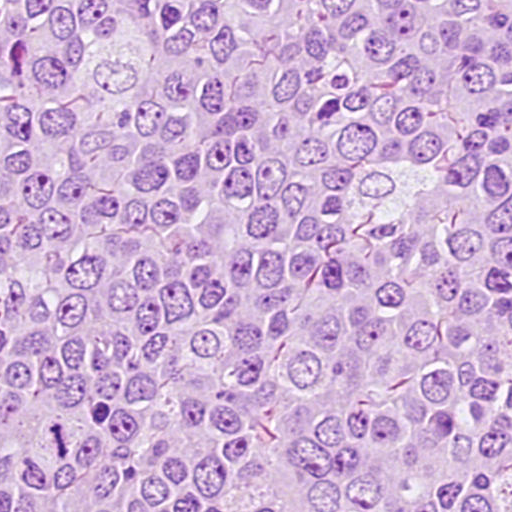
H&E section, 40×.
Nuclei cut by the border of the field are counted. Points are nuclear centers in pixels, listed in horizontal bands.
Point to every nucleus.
(16, 24) (16, 56) (36, 6) (61, 22) (75, 51) (90, 9) (104, 26) (142, 7) (169, 16) (178, 41)
(204, 16) (222, 44) (258, 3) (288, 51) (314, 44) (337, 5) (351, 24) (378, 46) (391, 1) (400, 18)
(427, 42) (449, 32) (464, 5) (496, 20) (499, 52) (19, 122) (49, 71) (56, 120) (114, 76) (123, 119)
(148, 117) (175, 87) (212, 96) (225, 125) (245, 117) (280, 127) (286, 85) (302, 102) (313, 74) (327, 108)
(338, 80) (356, 99) (383, 108) (404, 66) (409, 120) (422, 80) (477, 77) (487, 117) (17, 161) (37, 189)
(72, 187) (74, 159) (94, 140) (118, 151) (150, 176) (171, 129) (186, 165) (218, 155) (237, 181) (242, 153)
(269, 177) (311, 151) (336, 177) (355, 140) (377, 185) (390, 147) (424, 146) (463, 169) (474, 140) (494, 180)
(498, 144) (2, 217) (3, 243) (30, 236) (53, 222) (105, 205) (135, 212) (163, 211) (189, 198) (197, 248)
(261, 220) (292, 197) (305, 227) (328, 235) (330, 204) (382, 230) (401, 245) (429, 253) (464, 243) (501, 217)
(501, 250) (13, 299) (38, 309) (71, 309) (85, 271) (122, 295) (145, 272) (146, 316) (175, 300) (199, 275)
(211, 293) (226, 306) (240, 266) (269, 269) (273, 298) (301, 263) (331, 274) (355, 272) (357, 315) (389, 294)
(446, 284) (472, 300) (497, 279) (503, 305) (2, 339) (16, 374) (35, 342) (49, 371) (72, 352) (98, 359)
(108, 383) (120, 346) (154, 346) (204, 342) (247, 337) (248, 369) (277, 324) (303, 369) (326, 328) (336, 367)
(369, 333) (420, 335) (457, 335) (465, 372) (8, 404) (58, 439) (71, 389) (99, 411) (121, 424) (139, 387)
(160, 446) (192, 410) (224, 419) (328, 430) (357, 423) (384, 427) (435, 384) (440, 423) (460, 446) (475, 409)
(482, 388) (492, 443) (502, 421) (509, 397) (4, 501) (24, 503) (32, 474) (63, 475) (87, 451) (106, 480)
(120, 451) (127, 472) (136, 506) (154, 489) (173, 469) (187, 503) (208, 475) (211, 509) (234, 448) (250, 468)
(265, 509) (309, 456) (324, 496) (345, 458) (362, 490) (409, 454) (427, 507) (448, 493) (475, 504) (481, 481)
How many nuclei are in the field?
The field holds 180 nuclei.